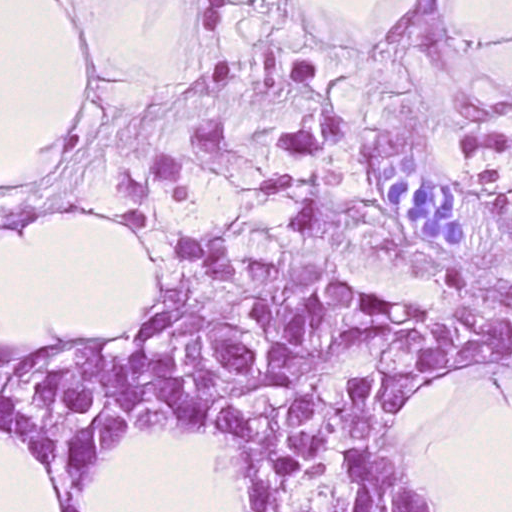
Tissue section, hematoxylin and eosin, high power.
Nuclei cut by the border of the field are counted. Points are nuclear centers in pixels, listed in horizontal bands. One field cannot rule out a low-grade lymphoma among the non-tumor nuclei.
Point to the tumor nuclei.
(210, 18); (217, 2); (220, 71); (302, 70); (330, 125); (131, 186); (165, 167); (212, 139); (275, 184); (298, 143)
(469, 144); (495, 141); (19, 218); (134, 218); (188, 248); (213, 254); (304, 216); (221, 271); (260, 271); (262, 315)
(301, 277); (314, 312); (339, 293); (374, 304); (414, 312); (464, 316); (32, 360); (107, 375); (138, 361); (154, 326)
(161, 364); (191, 324); (198, 365); (233, 355); (261, 382); (280, 355); (294, 329); (407, 338); (431, 359); (440, 333)
(490, 340); (6, 413); (23, 425); (49, 389); (77, 399); (111, 432); (152, 419); (168, 389); (193, 413); (233, 423)
(300, 410); (306, 444); (358, 391); (394, 388); (43, 450); (81, 448); (259, 494); (285, 465); (359, 476); (383, 475)
(408, 500)
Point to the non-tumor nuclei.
(269, 60); (413, 19); (432, 44); (268, 82); (469, 108); (501, 107); (70, 142); (380, 150); (408, 164); (427, 183)
(487, 176); (179, 193); (397, 192); (416, 213); (419, 197); (431, 228); (440, 214); (453, 232); (499, 204); (454, 278)
(315, 469)
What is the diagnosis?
DLBCL.
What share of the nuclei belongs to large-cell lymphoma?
61 of 82 nuclei (74%) belong to lymphoma cells.
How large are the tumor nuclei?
The typical tumor nucleus covers about 2.4 times the area of a non-tumor nucleus.